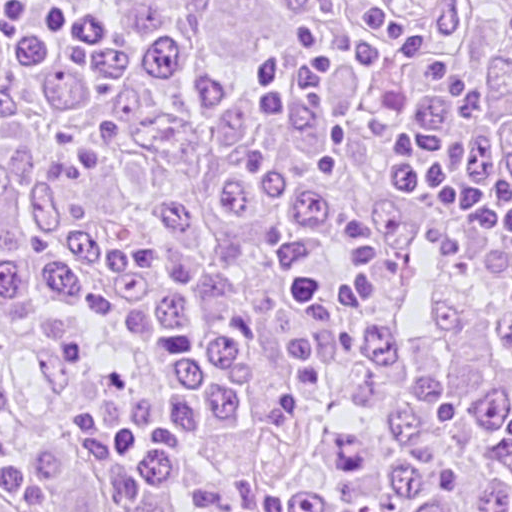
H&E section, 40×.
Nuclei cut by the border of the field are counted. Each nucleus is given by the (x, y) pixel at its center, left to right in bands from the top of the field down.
Nuclei:
(7, 27); (13, 9); (29, 50); (54, 18); (78, 54); (88, 29); (110, 62); (143, 19); (161, 57); (192, 22)
(296, 4); (304, 36); (320, 62); (325, 6); (341, 42); (364, 53); (373, 17); (394, 30); (411, 45); (448, 17)
(6, 104); (64, 88); (103, 88); (126, 104); (209, 91); (234, 122); (266, 71); (270, 102); (300, 116); (306, 78)
(312, 98); (376, 127); (394, 99); (432, 113); (435, 70); (456, 87); (469, 103); (498, 77); (2, 179); (20, 165)
(54, 172); (62, 137); (72, 172); (85, 157); (108, 130); (167, 136); (253, 160); (273, 184); (325, 164); (336, 134)
(355, 151); (402, 145); (403, 177); (428, 141); (434, 174); (454, 152); (480, 159); (502, 189); (508, 162); (9, 240)
(37, 243); (44, 206); (76, 210); (83, 246); (123, 233); (174, 216); (234, 198); (272, 235); (290, 253); (310, 208)
(355, 228); (362, 254); (392, 224); (431, 234); (446, 193); (448, 246); (469, 197); (484, 217); (507, 220); (8, 278)
(18, 310); (60, 277); (97, 303); (116, 260); (130, 286); (142, 257); (171, 311); (181, 272); (211, 284); (264, 304)
(303, 289); (317, 312); (346, 296); (362, 285); (390, 265); (445, 315); (496, 260); (52, 368); (53, 328); (70, 351)
(116, 380); (136, 321); (175, 344); (189, 373); (222, 351); (240, 325); (240, 373); (299, 348); (307, 375); (325, 345)
(344, 340); (379, 345); (505, 329); (1, 398); (84, 422); (96, 447); (110, 413); (123, 440); (141, 411); (163, 436)
(182, 415); (222, 400); (275, 416); (287, 402); (403, 425); (428, 389); (445, 411); (491, 408); (502, 447); (509, 426)
(10, 479); (33, 493); (48, 465); (124, 486); (154, 466); (205, 497); (243, 488); (271, 504); (305, 501); (349, 453)
(385, 502); (406, 480); (422, 453); (447, 479); (495, 497)
The field holds 145 nuclei.